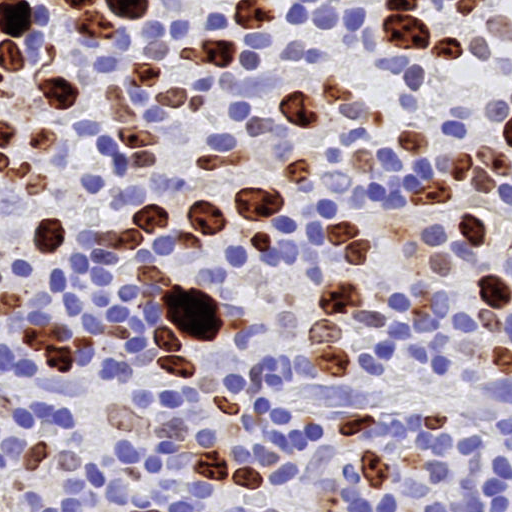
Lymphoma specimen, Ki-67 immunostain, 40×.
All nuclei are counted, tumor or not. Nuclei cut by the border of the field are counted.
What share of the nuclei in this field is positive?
About 34%, of roughly 240 counted.